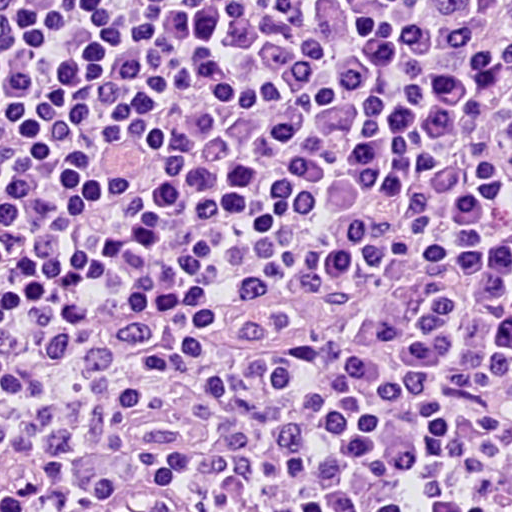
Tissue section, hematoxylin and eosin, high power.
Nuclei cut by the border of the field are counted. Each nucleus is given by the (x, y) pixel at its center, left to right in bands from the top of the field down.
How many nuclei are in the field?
The field holds 244 nuclei.
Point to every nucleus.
(3, 3) (3, 24) (6, 42) (24, 17) (33, 37) (53, 19) (68, 4) (88, 4) (93, 51) (100, 16)
(110, 35) (142, 31) (152, 12) (153, 58) (179, 21) (192, 3) (203, 52) (204, 26) (233, 9) (239, 33)
(262, 3) (273, 56) (274, 27) (282, 5) (294, 17) (311, 48) (364, 25) (382, 51) (384, 29) (409, 1)
(410, 33) (421, 43) (444, 5) (458, 36) (480, 59) (508, 54) (14, 111) (20, 81) (28, 127) (44, 111)
(56, 96) (66, 71) (78, 113) (82, 93) (92, 71) (107, 91) (120, 112) (130, 68) (137, 126) (141, 102)
(156, 83) (182, 78) (204, 122) (210, 70) (223, 90) (246, 98) (269, 91) (300, 70) (303, 102) (324, 96)
(350, 78) (372, 105) (399, 119) (412, 68) (413, 94) (440, 118) (442, 83) (471, 107) (484, 77) (5, 153)
(17, 187) (22, 163) (39, 150) (59, 130) (69, 178) (77, 159) (91, 189) (111, 132) (117, 185) (154, 137)
(173, 164) (178, 140) (200, 178) (214, 148) (240, 175) (262, 147) (281, 188) (282, 131) (297, 165) (310, 143)
(328, 156) (363, 153) (368, 128) (369, 176) (390, 185) (397, 144) (401, 162) (423, 161) (444, 179) (484, 170)
(490, 188) (7, 213) (8, 239) (43, 206) (43, 247) (59, 222) (75, 204) (111, 246) (134, 206) (143, 235)
(149, 218) (167, 193) (200, 248) (205, 208) (233, 201) (263, 222) (263, 247) (279, 206) (284, 235) (303, 201)
(355, 230) (371, 255) (379, 229) (398, 248) (417, 202) (419, 223) (433, 252) (465, 202) (466, 238) (1, 315)
(8, 300) (26, 266) (33, 290) (38, 317) (51, 267) (71, 278) (72, 314) (78, 259) (94, 268) (132, 258)
(137, 301) (144, 282) (166, 275) (166, 301) (179, 318) (188, 263) (192, 295) (202, 317) (206, 275) (233, 256)
(251, 287) (273, 270) (287, 258) (311, 260) (311, 281) (336, 298) (341, 259) (441, 305) (468, 258) (494, 286)
(503, 257) (6, 342) (9, 383) (57, 346) (82, 337) (97, 359) (133, 331) (155, 362) (166, 339) (178, 362)
(190, 346) (234, 382) (250, 331) (258, 367) (279, 320) (279, 376) (304, 353) (330, 350) (355, 367) (386, 331)
(413, 381) (418, 349) (429, 323) (442, 343) (461, 379) (470, 357) (480, 379) (497, 364) (503, 333) (1, 434)
(21, 444) (29, 428) (34, 387) (43, 416) (58, 442) (73, 410) (96, 421) (100, 384) (114, 441) (116, 416)
(128, 397) (154, 403) (159, 436) (200, 411) (215, 385) (238, 440) (289, 436) (314, 401) (334, 422) (340, 384)
(349, 404) (357, 445) (366, 422) (388, 389) (428, 408) (431, 445) (437, 426) (456, 447) (488, 423) (9, 504)
(26, 489) (53, 468) (103, 488) (146, 458) (159, 507) (163, 475) (177, 461) (218, 463) (219, 499) (243, 466)
(267, 468) (294, 465) (310, 507) (327, 469) (343, 503) (377, 468) (389, 508) (403, 459) (433, 489) (445, 507)
(473, 465) (475, 509) (489, 448) (501, 500)